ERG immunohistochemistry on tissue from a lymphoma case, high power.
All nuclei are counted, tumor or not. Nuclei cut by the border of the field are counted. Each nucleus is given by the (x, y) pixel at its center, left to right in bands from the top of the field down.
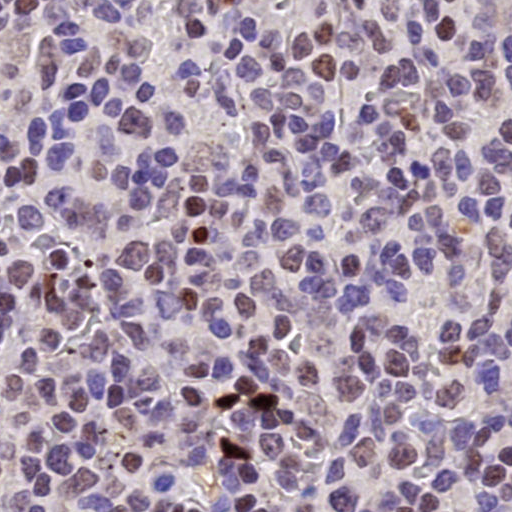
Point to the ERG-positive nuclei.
(21, 22); (25, 6); (47, 46); (56, 9); (66, 28); (81, 3); (89, 62); (106, 12); (116, 39); (136, 48)
(144, 12); (186, 6); (193, 27); (217, 5); (233, 48); (269, 38); (276, 61); (301, 46); (320, 10); (323, 33)
(349, 41); (358, 3); (374, 35); (389, 10); (430, 10); (445, 28); (484, 17); (488, 41); (8, 70); (22, 98)
(47, 73); (74, 90); (112, 64); (130, 71); (134, 122); (191, 87); (220, 82); (262, 98); (277, 123); (291, 100)
(292, 77); (315, 91); (324, 66); (349, 69); (388, 78); (391, 106); (407, 72); (407, 118); (442, 111); (457, 85)
(483, 82); (10, 150); (11, 175); (28, 169); (98, 170); (120, 175); (197, 157); (198, 182); (220, 163); (250, 173)
(260, 132); (272, 155); (290, 184); (306, 143); (311, 164); (342, 162); (353, 131); (355, 183); (383, 128); (386, 153)
(396, 178); (397, 140); (442, 163); (449, 188); (457, 130); (488, 183); (495, 152); (501, 168); (506, 130); (3, 248)
(44, 241); (69, 217); (124, 221); (134, 255); (139, 199); (164, 251); (168, 198); (179, 231); (194, 255); (195, 205)
(200, 234); (218, 208); (236, 218); (256, 234); (273, 199); (283, 228); (317, 205); (353, 236); (374, 218); (389, 193)
(409, 200); (415, 221); (429, 192); (433, 215); (447, 245); (463, 226); (495, 242); (6, 302); (19, 272); (48, 282)
(53, 302); (58, 258); (70, 318); (81, 299); (82, 281); (153, 273); (171, 268); (188, 297); (197, 278); (209, 308)
(210, 261); (231, 283); (243, 304); (248, 257); (261, 281); (280, 300); (294, 257); (313, 262); (328, 288); (349, 265)
(400, 266); (493, 302); (502, 266); (5, 321); (30, 359); (50, 338); (95, 346); (134, 333); (149, 382); (175, 345)
(196, 370); (279, 361); (280, 326); (307, 372); (348, 362); (357, 338); (365, 361); (372, 374); (374, 323); (396, 333)
(396, 363); (410, 347); (421, 369); (449, 353); (450, 331); (470, 354); (479, 326); (497, 346); (13, 386); (22, 417)
(34, 441); (47, 390); (64, 421); (78, 399); (89, 432); (113, 395); (125, 416); (132, 386); (143, 405); (151, 437)
(161, 412); (189, 426); (190, 395); (226, 400); (244, 384); (244, 419); (263, 400); (269, 419); (271, 444); (281, 386)
(285, 415); (303, 430); (316, 404); (348, 387); (383, 387); (391, 413); (399, 435); (403, 391); (437, 443); (451, 394)
(481, 436); (7, 449); (20, 499); (29, 466); (42, 484); (60, 459); (78, 483); (112, 486); (119, 508); (131, 462)
(137, 499); (161, 505); (178, 507); (195, 456); (224, 465); (232, 449); (245, 503); (248, 472); (285, 479); (290, 461)
(335, 469); (343, 499); (363, 451); (401, 456); (404, 509); (408, 490); (428, 502); (471, 474); (473, 456); (493, 474)
(505, 492); (506, 455)
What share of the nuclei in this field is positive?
76% (222 positive).